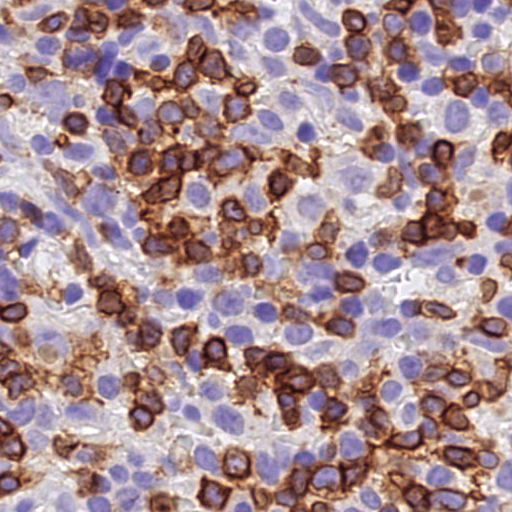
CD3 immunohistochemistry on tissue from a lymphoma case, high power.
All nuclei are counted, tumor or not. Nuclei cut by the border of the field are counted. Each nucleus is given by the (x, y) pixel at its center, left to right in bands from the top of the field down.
42% of the counted nuclei are positive (102 positive).
Positive:
(54, 22) (79, 18) (98, 22) (127, 17) (194, 48) (197, 4) (305, 55) (353, 21) (358, 46) (397, 50)
(398, 5) (441, 3) (444, 27) (35, 73) (76, 123) (112, 92) (126, 116) (171, 113) (182, 74) (190, 105)
(213, 65) (235, 109) (246, 88) (344, 74) (380, 87) (394, 103) (465, 84) (113, 140) (139, 162) (150, 132)
(162, 189) (169, 162) (187, 160) (278, 183) (390, 184) (408, 133) (442, 152) (501, 143) (158, 244) (178, 227)
(197, 250) (232, 208) (254, 227) (317, 251) (327, 232) (412, 232) (433, 226) (434, 199) (465, 227) (13, 310)
(99, 279) (110, 302) (251, 264) (292, 312) (349, 282) (439, 309) (487, 288) (507, 260) (7, 367) (18, 382)
(148, 333) (155, 374) (183, 337) (215, 349) (253, 355) (275, 359) (300, 382) (326, 376) (340, 325) (433, 374)
(458, 377) (493, 326) (501, 372) (3, 428) (12, 447) (73, 384) (141, 417) (150, 402) (246, 385) (285, 399)
(334, 410) (367, 402) (378, 418) (404, 440) (428, 428) (432, 404) (453, 417) (470, 398) (9, 483) (163, 503)
(212, 493) (237, 463) (285, 498) (299, 480) (319, 507) (326, 476) (350, 473) (389, 507) (399, 478) (415, 493)
(448, 497) (458, 456)